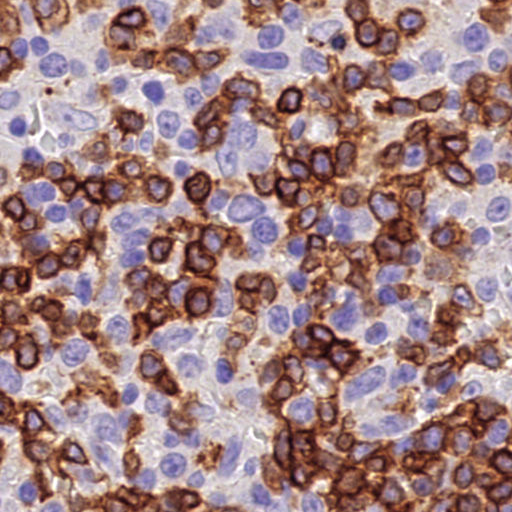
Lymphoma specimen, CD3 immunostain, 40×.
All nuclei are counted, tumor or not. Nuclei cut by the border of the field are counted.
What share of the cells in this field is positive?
About 56%, of roughly 240 counted.